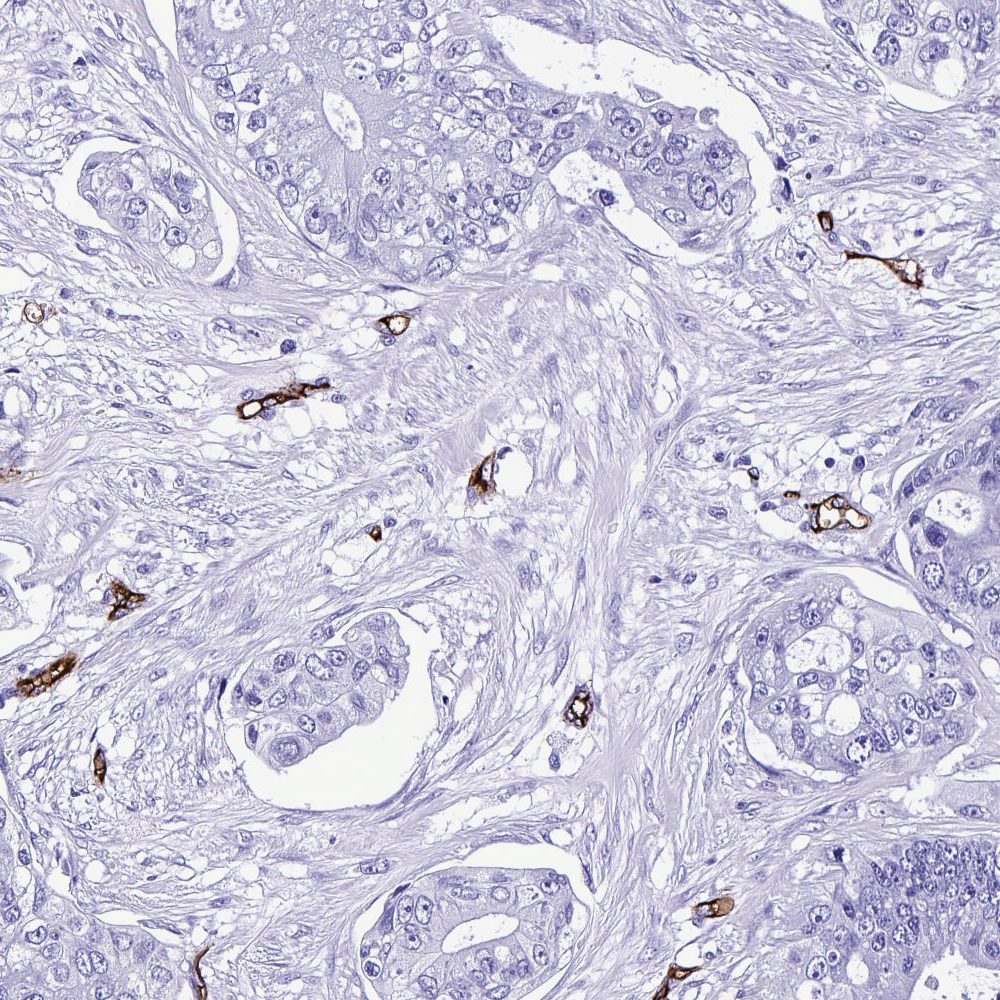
CD34 immunohistochemistry of colorectal cancer; the field is about 0.5 mm wide.
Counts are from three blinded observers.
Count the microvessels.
About 16 (median of the three counts; range 14 to 17).
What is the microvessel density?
About 60 per mm².